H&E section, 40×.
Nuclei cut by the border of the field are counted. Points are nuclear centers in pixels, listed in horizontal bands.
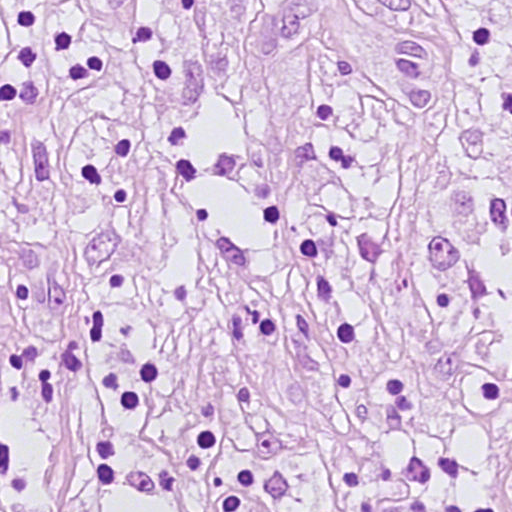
The field holds 99 nuclei.
Nuclei:
(25, 18), (26, 55), (63, 40), (94, 62), (143, 33), (187, 3), (199, 14), (218, 63), (288, 22), (395, 4)
(411, 48), (473, 57), (480, 35), (7, 91), (27, 90), (77, 71), (161, 69), (191, 80), (324, 111), (343, 67)
(408, 67), (419, 97), (507, 102), (4, 136), (39, 159), (90, 173), (122, 147), (176, 134), (185, 169), (223, 165)
(256, 159), (262, 190), (303, 154), (335, 152), (346, 160), (471, 140), (101, 246), (120, 195), (201, 213), (230, 249)
(271, 214), (308, 247), (330, 217), (368, 247), (442, 253), (463, 203), (497, 210), (21, 291), (28, 257), (54, 293)
(115, 280), (180, 292), (322, 286), (442, 299), (475, 282), (15, 361), (30, 352), (44, 375), (70, 357), (96, 326)
(109, 380), (147, 372), (236, 326), (267, 326), (302, 324), (304, 357), (344, 379), (345, 332), (447, 363), (47, 392)
(129, 399), (205, 439), (206, 410), (243, 393), (267, 441), (361, 410), (392, 416), (394, 386), (403, 403), (489, 390)
(3, 457), (18, 483), (105, 449), (105, 473), (140, 480), (165, 480), (192, 462), (217, 481), (230, 503), (245, 477)
(276, 485), (350, 478), (365, 506), (386, 474), (417, 470), (417, 506), (448, 464), (452, 508), (483, 509)